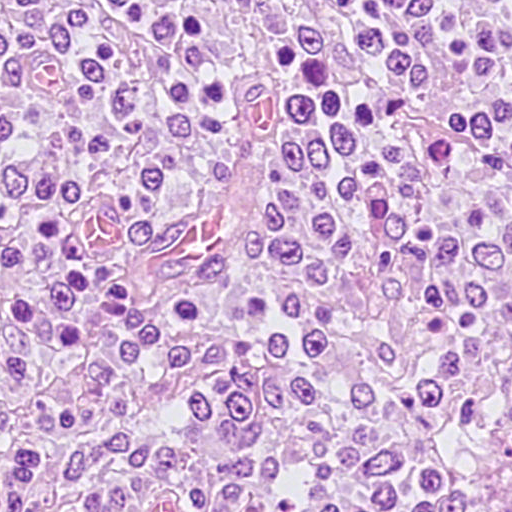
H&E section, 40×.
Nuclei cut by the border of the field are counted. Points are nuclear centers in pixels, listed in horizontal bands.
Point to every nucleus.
(3, 44) (26, 2) (26, 39) (34, 19) (59, 38) (76, 17) (105, 51) (117, 2) (134, 12) (163, 27)
(191, 25) (192, 56) (285, 55) (309, 39) (342, 2) (368, 37) (371, 8) (394, 3) (397, 61) (401, 37)
(418, 6) (447, 21) (456, 46) (486, 39) (505, 38) (13, 70) (85, 91) (92, 69) (121, 102) (133, 126)
(178, 124) (179, 91) (210, 124) (213, 91) (254, 92) (299, 107) (313, 71) (330, 102) (363, 113) (394, 105)
(418, 73) (457, 122) (480, 125) (482, 64) (501, 109) (4, 128) (13, 180) (45, 187) (70, 190) (98, 144)
(150, 178) (221, 171) (292, 155) (318, 153) (318, 188) (341, 138) (347, 187) (369, 167) (393, 153) (438, 150)
(493, 160) (49, 228) (72, 246) (124, 201) (140, 232) (145, 202) (168, 235) (253, 242) (273, 216) (287, 200)
(290, 251) (323, 222) (342, 245) (377, 207) (394, 226) (423, 233) (447, 250) (475, 217) (488, 255) (508, 236)
(9, 256) (21, 310) (62, 296) (77, 279) (117, 291) (133, 318) (168, 269) (186, 309) (211, 266) (255, 305)
(291, 306) (317, 271) (322, 313) (384, 257) (390, 287) (432, 295) (450, 293) (466, 319) (474, 293) (15, 338)
(16, 367) (69, 335) (99, 372) (129, 350) (148, 334) (179, 355) (214, 354) (240, 378) (242, 346) (277, 344)
(313, 342) (386, 352) (435, 325) (449, 363) (471, 345) (67, 418) (118, 406) (118, 441) (200, 406) (227, 431)
(238, 405) (249, 434) (272, 391) (303, 389) (361, 395) (363, 434) (429, 392) (466, 411) (14, 500) (21, 473)
(26, 457) (74, 465) (93, 502) (116, 497) (139, 455) (165, 458) (197, 497) (230, 490) (237, 466) (269, 467)
(319, 448) (323, 470) (330, 507) (348, 454) (383, 462) (384, 495) (422, 506) (429, 479) (452, 501)
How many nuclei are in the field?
The field holds 149 nuclei.